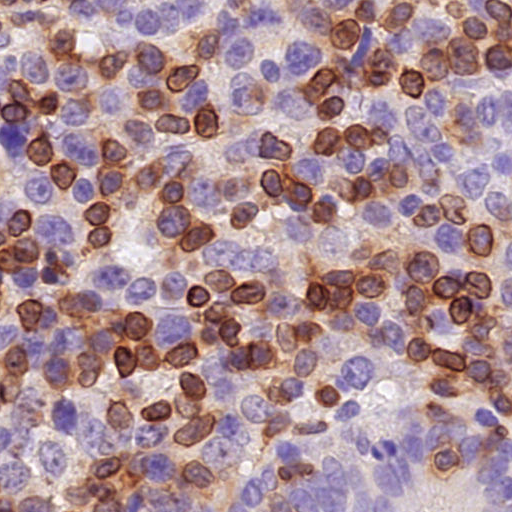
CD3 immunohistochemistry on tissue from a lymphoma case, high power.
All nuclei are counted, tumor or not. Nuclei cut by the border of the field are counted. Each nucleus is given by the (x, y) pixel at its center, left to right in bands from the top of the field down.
53% of the counted nuclei are positive (109 positive).
Positive:
(65, 42); (113, 63); (345, 33); (366, 11); (383, 57); (403, 11); (454, 8); (461, 56); (474, 27); (498, 8)
(499, 58); (502, 32); (13, 113); (21, 94); (48, 103); (145, 66); (151, 99); (172, 123); (183, 76); (205, 121)
(319, 84); (330, 107); (376, 77); (412, 83); (434, 65); (39, 150); (62, 174); (111, 181); (113, 150); (146, 177)
(173, 191); (272, 182); (274, 147); (328, 141); (358, 136); (362, 185); (379, 134); (399, 176); (18, 222); (25, 249)
(97, 212); (100, 236); (174, 220); (245, 211); (299, 192); (322, 212); (429, 214); (452, 207); (480, 240); (10, 259)
(30, 313); (49, 276); (50, 257); (79, 304); (198, 295); (214, 314); (220, 280); (249, 292); (318, 294); (339, 276)
(341, 296); (370, 285); (386, 260); (414, 298); (423, 267); (447, 286); (459, 308); (478, 284); (15, 361); (56, 370)
(86, 378); (88, 361); (102, 341); (125, 360); (135, 324); (147, 357); (181, 355); (208, 334); (229, 333); (237, 357)
(261, 354); (286, 337); (307, 329); (419, 348); (449, 360); (479, 370); (484, 327); (499, 377); (8, 388); (119, 416)
(157, 411); (190, 384); (194, 430); (276, 423); (277, 394); (310, 427); (328, 396); (438, 414); (444, 388); (503, 403)
(4, 505); (34, 504); (76, 495); (101, 489); (108, 467); (108, 507); (198, 474); (284, 473); (446, 458)